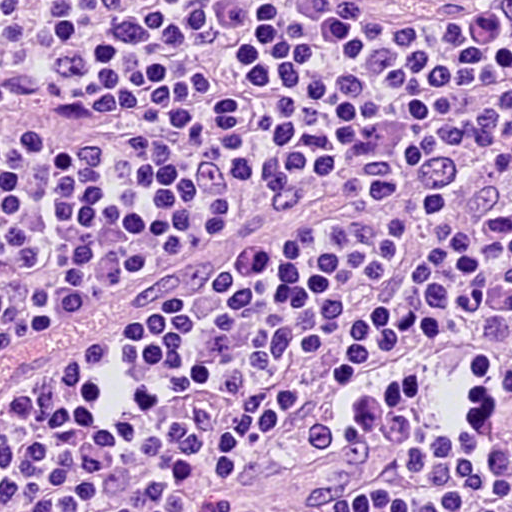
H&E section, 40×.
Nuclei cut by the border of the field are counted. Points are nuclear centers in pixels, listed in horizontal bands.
Nuclei:
(8, 5); (12, 32); (44, 38); (60, 8); (64, 29); (86, 4); (104, 52); (110, 3); (129, 62); (130, 32)
(153, 19); (172, 35); (196, 18); (206, 35); (232, 13); (246, 53); (265, 11); (265, 33); (279, 50); (294, 28)
(301, 53); (319, 4); (337, 29); (346, 10); (352, 47); (372, 29); (379, 60); (405, 35); (416, 60); (451, 8)
(451, 33); (469, 55); (485, 23); (503, 56); (507, 7); (21, 83); (53, 88); (69, 64); (73, 109); (92, 87)
(105, 103); (107, 78); (126, 98); (137, 78); (151, 114); (155, 71); (159, 94); (179, 90); (179, 116); (199, 82)
(225, 105); (225, 121); (257, 75); (265, 122); (285, 105); (287, 74); (309, 115); (316, 89); (345, 111); (350, 85)
(368, 109); (395, 77); (417, 109); (438, 76); (441, 104); (465, 75); (467, 126); (487, 73); (488, 118); (506, 99)
(8, 180); (13, 158); (31, 141); (61, 160); (64, 185); (87, 175); (89, 154); (122, 168); (138, 142); (144, 175)
(160, 153); (165, 174); (185, 188); (195, 133); (210, 177); (212, 152); (232, 140); (240, 168); (269, 168); (277, 181)
(282, 133); (295, 160); (313, 139); (323, 165); (344, 134); (352, 187); (363, 147); (377, 167); (381, 189); (412, 154)
(427, 144); (437, 172); (449, 133); (483, 137); (502, 161); (507, 128); (11, 204); (15, 235); (63, 210); (82, 254)
(85, 214); (91, 194); (110, 213); (127, 196); (133, 223); (158, 226); (163, 198); (171, 244); (180, 218); (214, 224)
(218, 207); (250, 225); (287, 197); (290, 249); (305, 235); (338, 236); (363, 233); (387, 248); (396, 227); (433, 203)
(442, 231); (459, 241); (482, 201); (492, 249); (500, 223); (509, 245); (8, 314); (27, 257); (38, 297); (71, 302)
(74, 276); (107, 268); (133, 262); (156, 289); (172, 305); (197, 275); (222, 281); (239, 298); (258, 260); (272, 319)
(281, 292); (287, 272); (298, 296); (306, 318); (316, 283); (327, 262); (331, 308); (342, 275); (355, 258); (373, 269)
(379, 316); (390, 288); (420, 272); (436, 256); (436, 295); (462, 301); (466, 264); (508, 274); (3, 340); (21, 326)
(39, 322); (71, 374); (93, 353); (129, 353); (132, 331); (152, 353); (155, 323); (171, 339); (172, 359); (178, 382)
(181, 323); (198, 372); (223, 321); (233, 380); (258, 359); (259, 339); (280, 340); (310, 343); (329, 326); (343, 372)
(356, 353); (359, 329); (386, 338); (406, 321); (429, 326); (479, 364); (495, 328); (507, 380); (21, 404); (44, 404)
(57, 417); (65, 434); (82, 416); (89, 391); (103, 438); (124, 430); (143, 398); (150, 445); (176, 430); (191, 444)
(202, 419); (226, 442); (243, 425); (253, 437); (254, 401); (267, 419); (286, 399); (319, 435); (350, 433); (366, 412)
(391, 394); (396, 429); (409, 385); (440, 446); (467, 441); (476, 393); (481, 412); (4, 455); (6, 489); (27, 468)
(30, 491); (36, 450); (42, 506); (57, 476); (64, 457); (66, 504); (85, 490); (89, 463); (116, 480); (137, 497)
(155, 489); (173, 503); (180, 468); (223, 466); (223, 505); (324, 494); (341, 506); (355, 452); (360, 504); (379, 497)
(398, 506); (414, 460); (427, 508); (439, 473); (451, 500); (463, 467); (473, 481); (497, 461); (500, 487)
The field holds 259 nuclei.